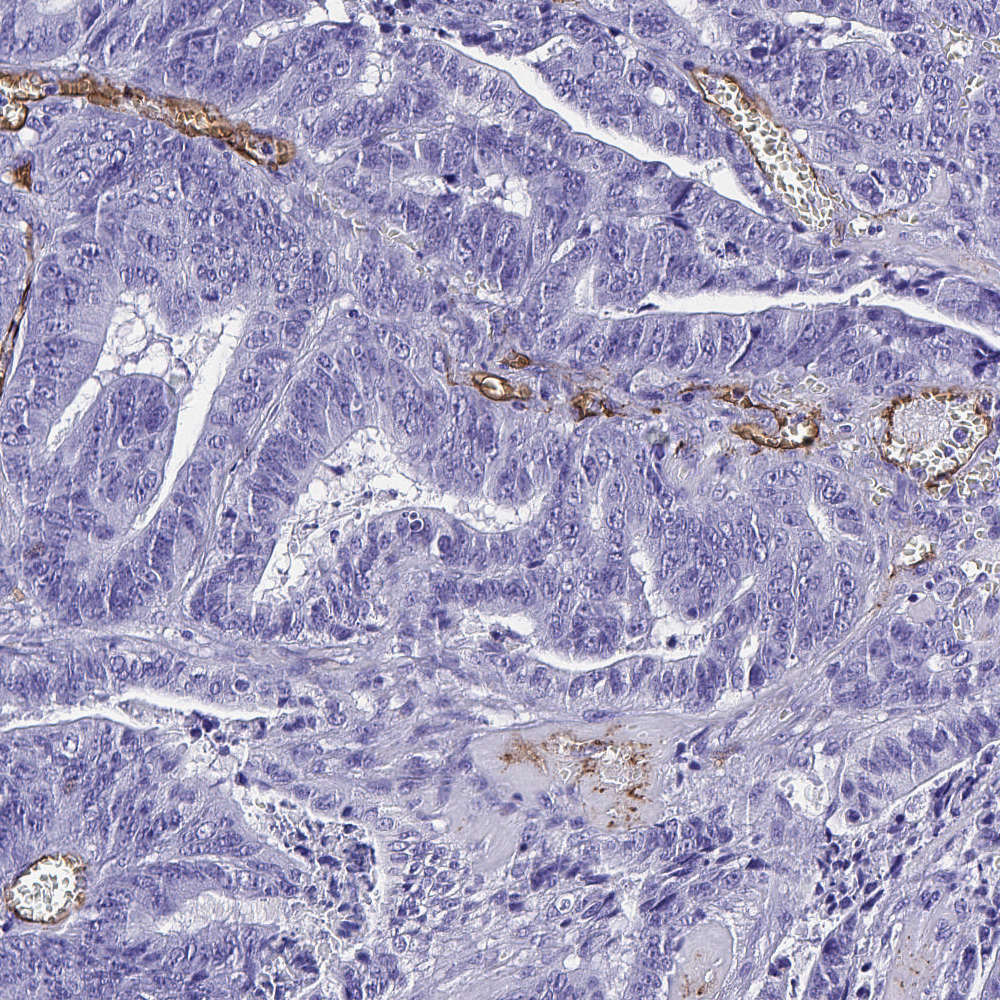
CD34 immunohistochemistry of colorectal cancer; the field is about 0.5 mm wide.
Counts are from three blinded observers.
The field holds about 13 CD34-positive vessels, or roughly 50 per mm². The observers' counts ran from 9 to 15.